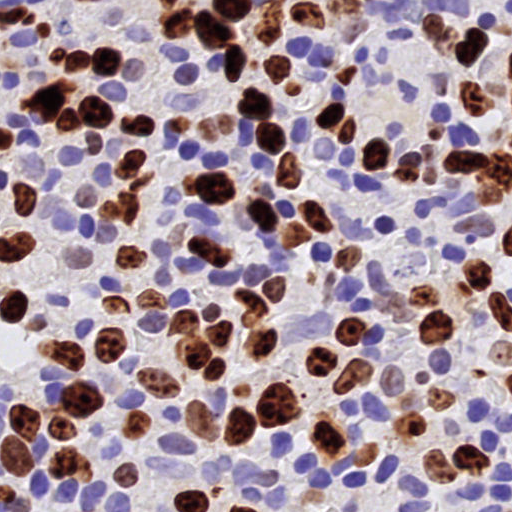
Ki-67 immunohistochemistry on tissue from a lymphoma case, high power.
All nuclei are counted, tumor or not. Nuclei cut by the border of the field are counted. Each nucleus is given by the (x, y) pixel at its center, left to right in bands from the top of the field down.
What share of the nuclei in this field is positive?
50%: 122 of 245.
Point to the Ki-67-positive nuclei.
(12, 15); (29, 18); (43, 30); (56, 55); (76, 60); (106, 60); (168, 2); (177, 21); (211, 29); (232, 7)
(233, 62); (270, 23); (308, 14); (343, 6); (354, 29); (433, 23); (445, 41); (470, 46); (47, 99); (68, 120)
(94, 112); (132, 69); (137, 124); (178, 124); (186, 73); (225, 123); (255, 104); (276, 67); (293, 88); (329, 114)
(345, 74); (439, 83); (474, 98); (509, 65); (5, 138); (93, 142); (130, 163); (140, 182); (208, 129); (266, 190)
(270, 137); (287, 170); (346, 131); (375, 154); (405, 173); (409, 158); (427, 151); (429, 175); (433, 133); (463, 161)
(498, 170); (15, 247); (24, 198); (85, 196); (106, 232); (108, 210); (128, 206); (177, 235); (207, 194); (209, 252)
(261, 214); (294, 234); (314, 215); (476, 224); (489, 193); (507, 242); (13, 307); (77, 258); (116, 304); (129, 257)
(151, 300); (211, 312); (251, 307); (256, 274); (274, 288); (347, 258); (389, 302); (403, 316); (423, 296); (463, 288)
(477, 274); (501, 310); (65, 354); (109, 344); (153, 321); (158, 383); (184, 323); (192, 352); (214, 369); (219, 333)
(261, 343); (321, 362); (351, 331); (352, 375); (392, 381); (422, 377); (436, 328); (501, 352); (509, 382); (24, 422)
(61, 429); (80, 399); (137, 425); (176, 444); (201, 421); (239, 426); (242, 390); (277, 406); (410, 401); (410, 425)
(440, 399); (12, 499); (15, 456); (70, 465); (125, 475); (191, 501); (240, 509); (266, 478); (312, 496); (365, 455)
(438, 467); (470, 459)
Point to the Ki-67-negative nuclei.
(9, 2); (23, 37); (32, 0); (63, 27); (112, 16); (138, 33); (173, 51); (214, 61); (260, 1); (299, 46)
(321, 55); (361, 54); (373, 7); (381, 56); (393, 11); (400, 33); (413, 11); (431, 5); (456, 6); (485, 20)
(508, 6); (10, 79); (16, 120); (34, 118); (112, 90); (184, 101); (313, 75); (338, 91); (369, 76); (386, 77)
(407, 90); (440, 112); (2, 178); (27, 137); (32, 164); (51, 179); (70, 155); (103, 174); (113, 147); (168, 138)
(188, 148); (214, 159); (244, 132); (258, 159); (299, 129); (323, 147); (339, 177); (346, 156); (364, 181); (393, 130)
(455, 135); (469, 133); (63, 220); (86, 226); (166, 218); (171, 196); (266, 239); (284, 207); (320, 250); (354, 228)
(384, 223); (413, 235); (427, 205); (453, 252); (462, 205); (57, 299); (109, 284); (162, 262); (179, 298); (189, 264)
(223, 277); (279, 258); (347, 288); (359, 304); (376, 276); (509, 294); (54, 374); (83, 328); (128, 363); (308, 327)
(371, 352); (374, 335); (440, 361); (1, 425); (2, 409); (5, 393); (53, 392); (96, 430); (130, 400); (171, 413)
(220, 398); (281, 442); (327, 438); (348, 407); (353, 432); (374, 408); (451, 427); (477, 410); (488, 440); (1, 508)
(39, 448); (39, 484); (66, 491); (92, 495); (112, 451); (117, 502); (160, 463); (214, 469); (243, 471); (251, 493)
(275, 498); (305, 462); (320, 479); (343, 464); (350, 507); (355, 479); (386, 468); (413, 486); (413, 506); (471, 492)
(491, 508); (501, 492); (502, 472)